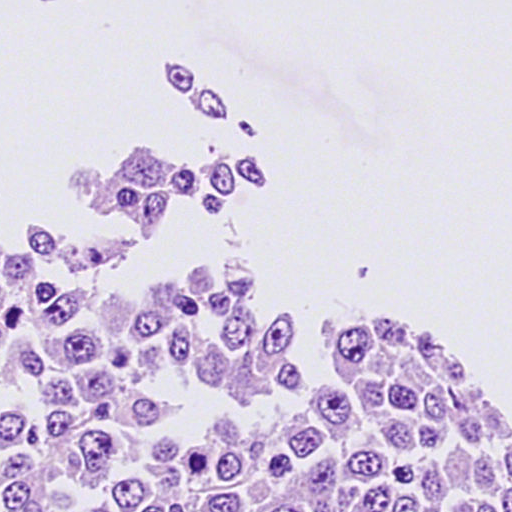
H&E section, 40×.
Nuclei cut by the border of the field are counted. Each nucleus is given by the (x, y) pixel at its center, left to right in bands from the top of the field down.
The field holds 72 nuclei.
Nuclei:
(180, 78) (211, 103) (141, 169) (183, 179) (222, 178) (249, 170) (41, 242) (94, 254) (126, 196) (153, 204)
(211, 203) (13, 316) (15, 265) (45, 291) (61, 309) (185, 304) (219, 303) (238, 286) (32, 361) (79, 348)
(119, 359) (147, 322) (179, 346) (211, 368) (236, 329) (276, 336) (288, 376) (353, 344) (384, 329) (425, 344)
(456, 370) (9, 426) (32, 434) (58, 422) (62, 390) (95, 385) (102, 410) (144, 411) (226, 430) (305, 441)
(334, 406) (374, 392) (396, 432) (402, 396) (427, 435) (432, 407) (470, 429) (16, 494) (17, 465) (32, 507)
(95, 448) (127, 492) (152, 509) (164, 448) (171, 476) (176, 508) (197, 462) (224, 503) (228, 465) (256, 449)
(279, 464) (283, 509) (321, 475) (364, 462) (374, 499) (403, 473) (403, 504) (430, 483) (482, 473) (486, 508)
(507, 500) (509, 462)